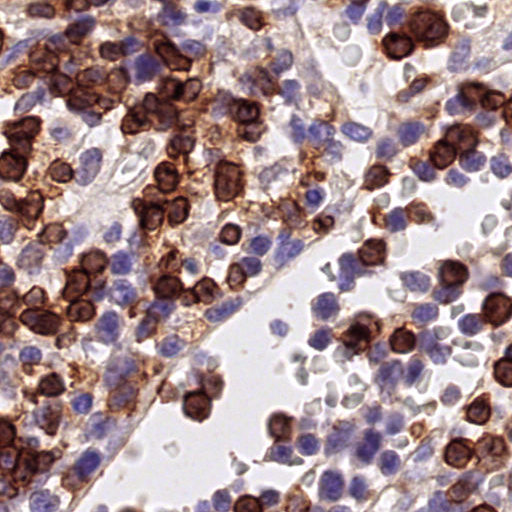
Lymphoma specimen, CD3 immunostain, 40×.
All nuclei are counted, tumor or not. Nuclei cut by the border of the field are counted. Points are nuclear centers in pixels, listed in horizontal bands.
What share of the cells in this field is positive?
46% (96 positive).
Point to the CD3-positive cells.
(1, 38), (40, 9), (44, 59), (78, 4), (79, 29), (97, 1), (110, 50), (172, 57), (251, 17), (358, 1)
(396, 44), (428, 26), (22, 79), (23, 126), (61, 84), (83, 97), (90, 76), (105, 102), (117, 79), (135, 119)
(150, 100), (167, 114), (171, 88), (191, 88), (220, 104), (247, 85), (247, 112), (266, 82), (413, 88), (472, 91)
(492, 100), (507, 112), (11, 167), (20, 145), (60, 171), (166, 177), (182, 143), (227, 180), (254, 131), (376, 176)
(441, 154), (461, 135), (7, 199), (31, 208), (52, 233), (152, 195), (152, 217), (179, 209), (230, 234), (291, 212)
(323, 223), (372, 251), (376, 217), (419, 211), (6, 299), (31, 258), (34, 296), (75, 283), (80, 310), (94, 260)
(168, 287), (171, 262), (188, 297), (208, 289), (235, 275), (452, 273), (496, 308), (8, 328), (41, 321), (65, 338)
(357, 336), (402, 339), (503, 372), (509, 351), (5, 433), (51, 420), (52, 384), (121, 396), (167, 391), (196, 405)
(210, 384), (279, 425), (416, 428), (479, 408), (483, 445), (498, 444), (2, 486), (4, 459), (24, 467), (44, 459)
(72, 480), (247, 504), (296, 500), (458, 452), (458, 491), (482, 508)